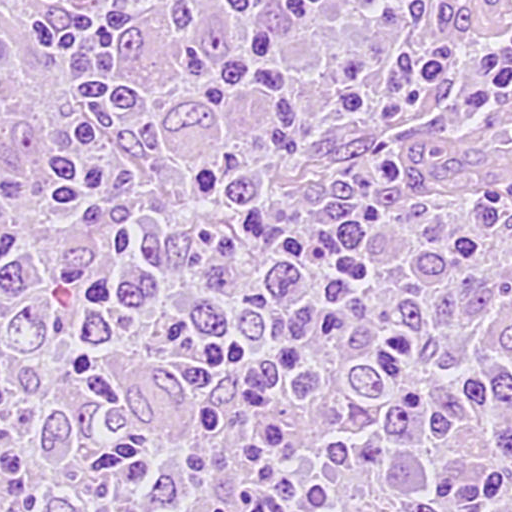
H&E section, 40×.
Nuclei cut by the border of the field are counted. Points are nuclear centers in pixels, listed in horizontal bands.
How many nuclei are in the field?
The field holds 145 nuclei.
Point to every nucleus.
(42, 33), (57, 18), (66, 40), (79, 60), (81, 21), (103, 35), (104, 60), (116, 18), (130, 39), (180, 13)
(194, 61), (214, 40), (238, 4), (260, 42), (296, 7), (404, 61), (416, 8), (441, 51), (444, 11), (462, 18)
(489, 60), (92, 88), (104, 119), (123, 96), (189, 116), (213, 95), (233, 71), (269, 77), (284, 112), (349, 70)
(352, 101), (389, 111), (412, 96), (430, 69), (442, 88), (476, 97), (502, 77), (23, 135), (62, 166), (84, 132)
(92, 178), (122, 178), (130, 143), (149, 134), (205, 179), (229, 160), (240, 189), (282, 140), (341, 189), (352, 148)
(389, 169), (414, 175), (415, 152), (453, 164), (5, 243), (63, 194), (92, 214), (119, 213), (121, 240), (151, 248)
(176, 248), (204, 235), (225, 245), (254, 221), (292, 246), (318, 252), (328, 242), (337, 209), (350, 233), (371, 213)
(388, 195), (465, 246), (489, 215), (491, 196), (11, 277), (61, 294), (71, 275), (78, 256), (97, 291), (130, 294)
(215, 276), (255, 300), (280, 278), (333, 289), (350, 267), (355, 307), (410, 313), (430, 263), (478, 301), (25, 331)
(28, 378), (81, 364), (95, 328), (173, 332), (196, 375), (208, 320), (213, 354), (234, 352), (251, 325), (268, 371)
(277, 328), (287, 357), (298, 322), (303, 383), (330, 322), (359, 337), (366, 381), (386, 362), (398, 343), (506, 338)
(55, 429), (87, 417), (101, 388), (114, 418), (137, 439), (139, 404), (168, 384), (209, 418), (223, 391), (252, 397)
(273, 434), (396, 420), (411, 399), (439, 423), (475, 390), (502, 386), (14, 463), (14, 486), (29, 500), (58, 505)
(106, 460), (125, 450), (136, 470), (163, 489), (194, 461), (244, 496), (252, 451), (258, 508), (264, 472), (285, 489)
(316, 495), (336, 452), (444, 486), (466, 492), (492, 483)